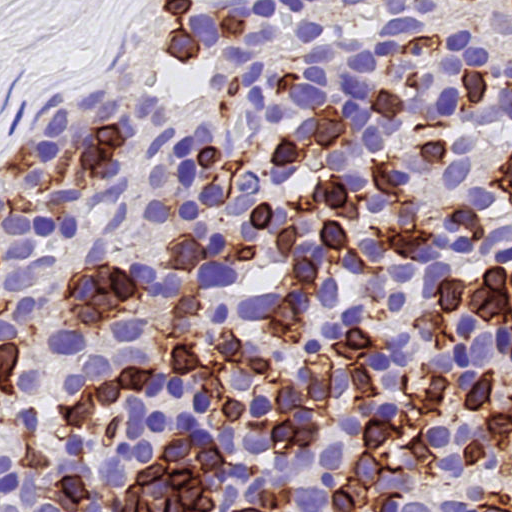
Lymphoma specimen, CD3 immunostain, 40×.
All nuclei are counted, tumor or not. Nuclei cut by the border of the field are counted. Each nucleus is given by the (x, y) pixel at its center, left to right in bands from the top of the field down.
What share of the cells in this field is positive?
32% (79 positive).
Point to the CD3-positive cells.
(177, 5); (182, 46); (232, 26); (233, 86); (286, 81); (387, 103); (473, 85); (91, 157); (107, 168); (108, 135)
(205, 155); (284, 152); (327, 130); (382, 180); (433, 150); (506, 175); (187, 254); (245, 252); (260, 215); (285, 239)
(318, 193); (332, 235); (335, 194); (348, 210); (408, 240); (468, 220); (83, 288); (88, 313); (102, 277); (106, 299)
(122, 284); (189, 305); (284, 314); (303, 269); (449, 294); (478, 297); (493, 306); (494, 277); (6, 364); (134, 376)
(183, 359); (229, 347); (258, 364); (344, 349); (356, 337); (361, 378); (81, 407); (108, 391); (112, 427); (232, 409)
(281, 432); (286, 398); (302, 415); (303, 437); (374, 434); (436, 386); (477, 393); (499, 423); (66, 503); (73, 488)
(129, 501); (149, 473); (157, 489); (177, 449); (178, 477); (190, 492); (204, 503); (208, 481); (209, 457); (220, 473)
(249, 509); (267, 498); (341, 501); (355, 492); (367, 469); (393, 481); (419, 448); (472, 452); (493, 509)